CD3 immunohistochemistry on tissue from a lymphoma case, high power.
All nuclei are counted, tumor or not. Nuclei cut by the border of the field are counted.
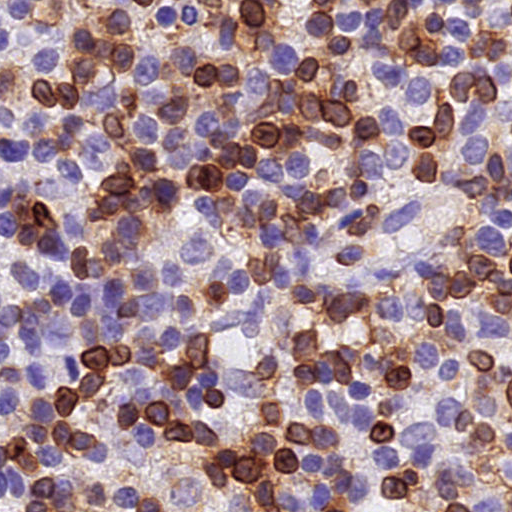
About 52% of the roughly 260 nuclei counted are positive.